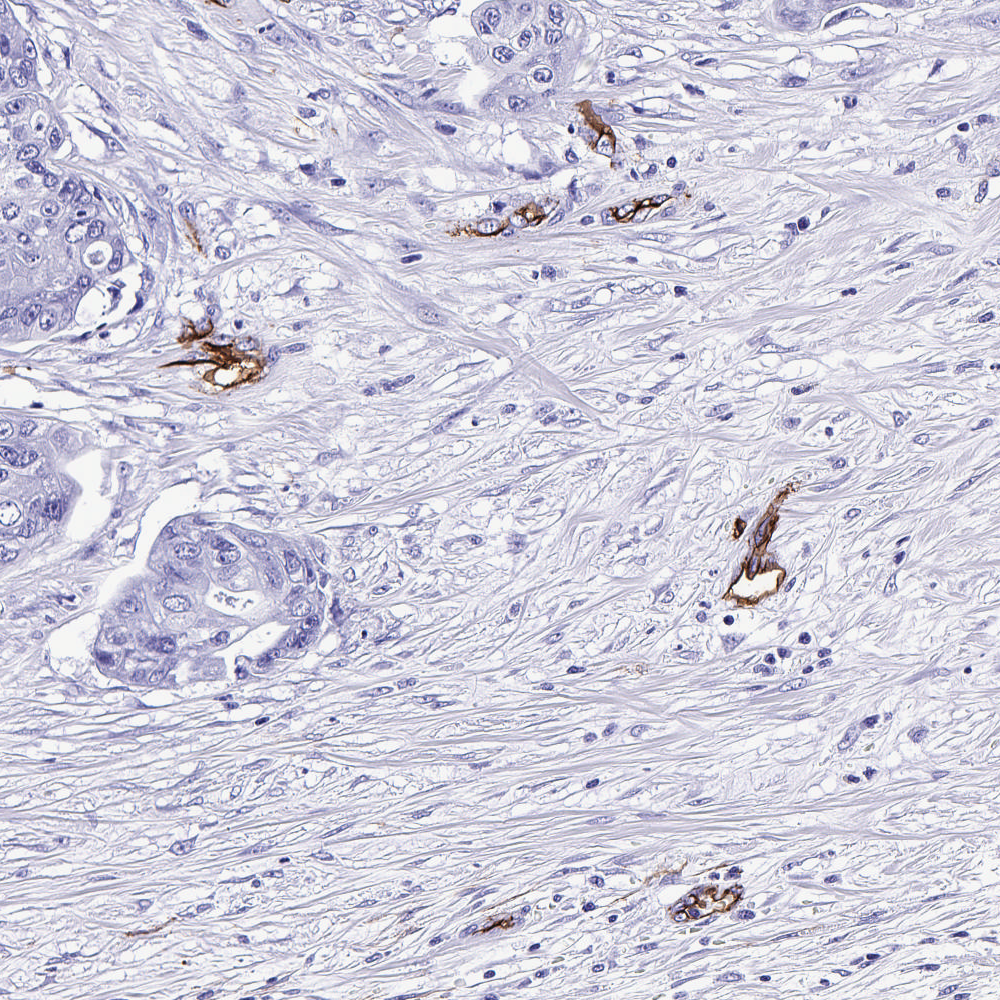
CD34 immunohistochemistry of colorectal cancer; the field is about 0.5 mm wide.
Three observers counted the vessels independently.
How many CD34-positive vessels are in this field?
About 9 (median of the three counts; range 8 to 11).